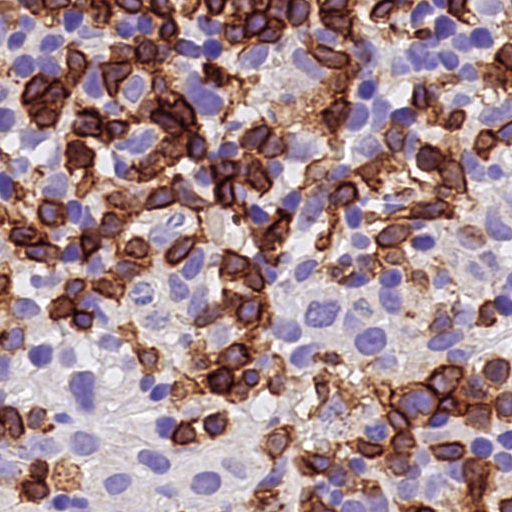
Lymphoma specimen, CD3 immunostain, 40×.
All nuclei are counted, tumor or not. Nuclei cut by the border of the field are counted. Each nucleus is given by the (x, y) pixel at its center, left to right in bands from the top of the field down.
Positive:
(30, 5); (55, 3); (75, 60); (100, 8); (129, 4); (145, 51); (160, 6); (163, 52); (167, 30); (214, 5)
(233, 32); (253, 23); (260, 4); (272, 31); (278, 8); (297, 11); (329, 57); (333, 5); (338, 23); (382, 7)
(456, 7); (505, 55); (33, 88); (44, 117); (56, 94); (86, 122); (113, 74); (117, 127); (158, 85); (180, 109)
(335, 111); (419, 96); (454, 119); (79, 154); (85, 185); (196, 147); (225, 168); (253, 136); (257, 176); (271, 145)
(370, 169); (394, 139); (428, 157); (453, 175); (483, 140); (505, 133); (21, 235); (42, 252); (50, 211); (88, 241)
(110, 224); (115, 199); (136, 248); (159, 198); (179, 250); (186, 194); (225, 192); (277, 229); (343, 194); (392, 234)
(428, 209); (2, 281); (61, 308); (74, 287); (110, 285); (126, 270); (207, 314); (234, 263); (249, 309); (253, 280)
(395, 257); (419, 277); (486, 315); (83, 320); (146, 356); (219, 379); (233, 356); (250, 376); (446, 379); (496, 370)
(11, 420); (35, 417); (184, 433); (215, 424); (275, 384); (275, 444); (396, 418); (403, 441); (414, 403); (447, 403)
(474, 387); (478, 416); (504, 403); (36, 489); (38, 469); (66, 476); (318, 461); (319, 507); (369, 449); (397, 462)
(424, 509); (448, 450); (475, 476); (505, 505)
Negative:
(15, 40); (26, 22); (51, 42); (72, 20); (87, 33); (124, 29); (144, 23); (186, 48); (208, 25); (211, 48)
(254, 56); (305, 62); (324, 36); (365, 53); (417, 53); (419, 13); (439, 3); (442, 26); (448, 60); (461, 43)
(480, 37); (5, 119); (23, 65); (48, 65); (92, 86); (111, 107); (133, 88); (202, 96); (356, 117); (365, 89)
(379, 114); (404, 117); (467, 72); (489, 116); (507, 107); (5, 185); (17, 165); (33, 137); (56, 186); (120, 168)
(123, 143); (143, 141); (202, 176); (211, 155); (228, 150); (240, 191); (273, 169); (303, 146); (340, 172); (368, 146)
(409, 145); (468, 161); (478, 174); (495, 171); (68, 253); (73, 210); (87, 219); (176, 219); (257, 214); (291, 200)
(309, 211); (352, 215); (360, 240); (422, 242); (495, 225); (24, 308); (35, 280); (88, 299); (94, 267); (142, 293)
(176, 288); (193, 264); (198, 300); (258, 260); (270, 275); (304, 270); (320, 313); (345, 259); (357, 280); (366, 260)
(389, 299); (390, 278); (441, 279); (461, 318); (502, 304); (3, 367); (12, 339); (40, 354); (67, 358); (109, 342)
(146, 382); (285, 329); (301, 355); (369, 340); (439, 323); (445, 340); (456, 355); (38, 447); (62, 417); (82, 389)
(83, 443); (159, 391); (165, 425); (331, 406); (376, 431); (437, 419); (480, 447); (505, 439); (60, 501); (79, 502)
(115, 482); (152, 460); (164, 489); (204, 483); (235, 466); (273, 477); (335, 497); (336, 476); (352, 506); (355, 465)
(378, 504); (407, 488); (413, 472); (421, 456); (455, 471); (503, 460)
45% of the counted nuclei are positive (104 of 230).